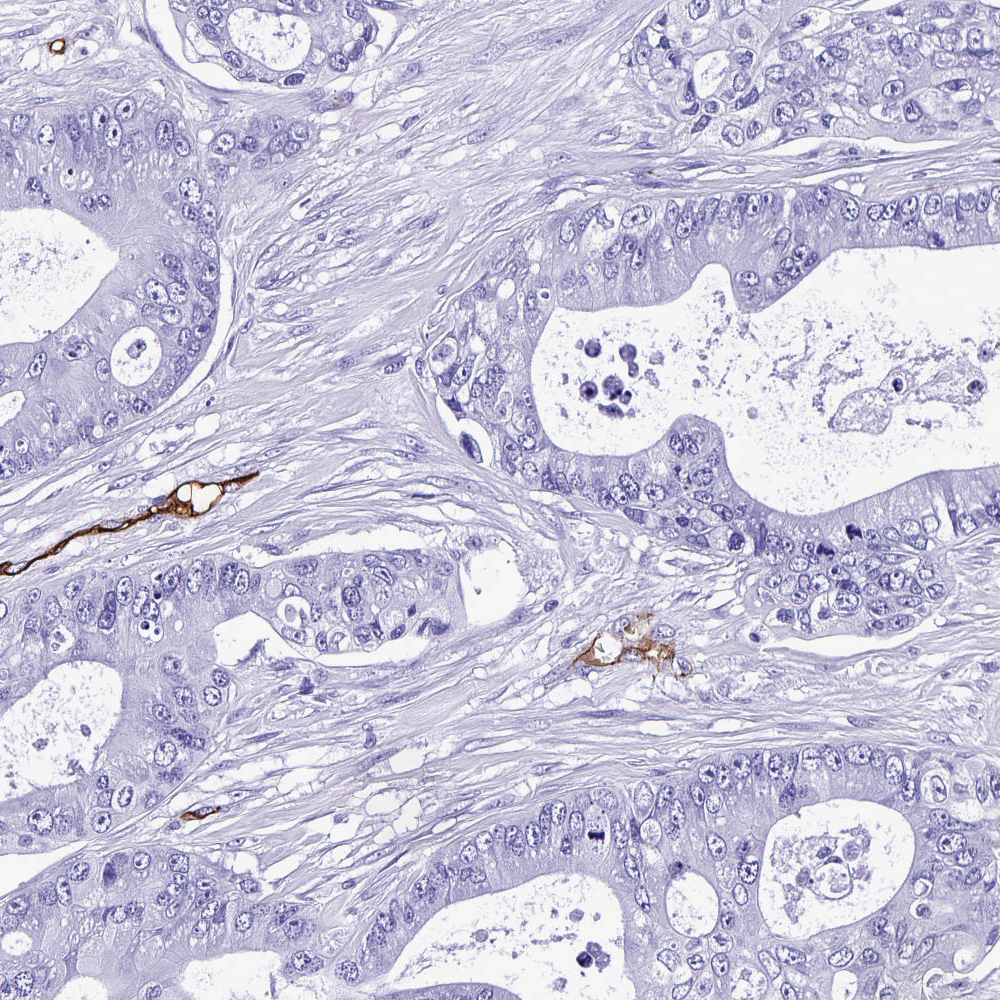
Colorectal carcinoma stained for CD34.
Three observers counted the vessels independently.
Vessel count, median: 4
Range across observers: 4 to 5
Microvessel density: about 20 per mm²